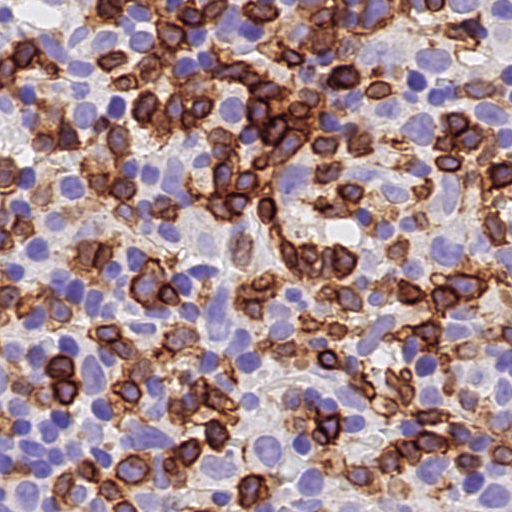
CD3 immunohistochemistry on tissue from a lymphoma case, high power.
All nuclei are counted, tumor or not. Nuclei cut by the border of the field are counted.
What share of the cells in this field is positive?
About 44%, of roughly 270 counted.